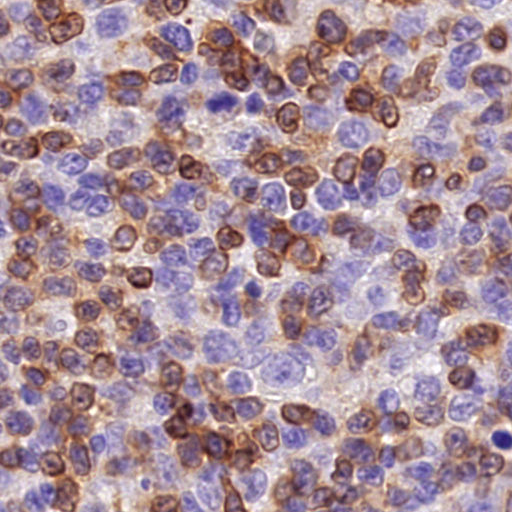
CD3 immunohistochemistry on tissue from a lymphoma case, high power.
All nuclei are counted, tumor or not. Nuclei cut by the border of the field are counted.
About 57% of the roughly 210 nuclei counted are positive.